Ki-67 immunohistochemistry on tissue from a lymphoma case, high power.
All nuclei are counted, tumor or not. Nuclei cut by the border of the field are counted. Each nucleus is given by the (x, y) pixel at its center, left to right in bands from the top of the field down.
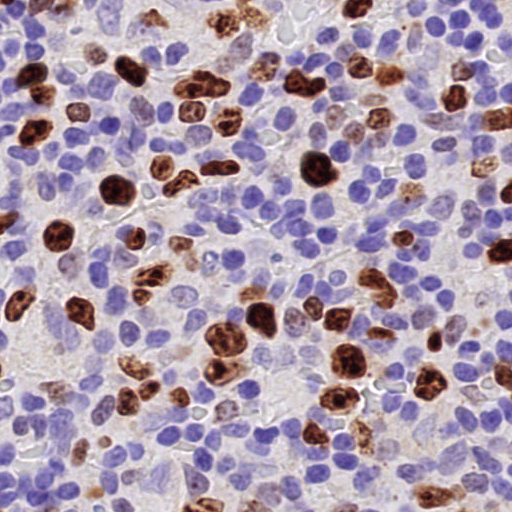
32% of the counted nuclei are positive (98 of 303).
Positive:
(6, 1) (39, 5) (61, 10) (94, 53) (153, 19) (223, 22) (234, 52) (252, 17) (343, 50) (356, 7)
(414, 37) (30, 74) (42, 94) (77, 111) (130, 70) (141, 109) (191, 111) (201, 85) (227, 121) (264, 66)
(303, 83) (334, 69) (334, 117) (340, 92) (359, 65) (372, 99) (379, 118) (388, 75) (443, 120) (454, 98)
(461, 71) (498, 118) (34, 131) (116, 190) (161, 167) (180, 182) (215, 163) (316, 135) (317, 169) (353, 131)
(379, 139) (409, 190) (443, 143) (484, 166) (7, 219) (58, 235) (136, 239) (179, 243) (402, 238) (500, 251)
(506, 193) (17, 304) (70, 263) (81, 311) (124, 258) (141, 295) (152, 274) (190, 259) (252, 293) (261, 318)
(313, 307) (337, 318) (370, 278) (384, 296) (423, 316) (481, 298) (135, 367) (220, 370) (225, 338) (295, 322)
(348, 361) (379, 332) (429, 383) (434, 340) (454, 329) (503, 375) (20, 425) (57, 391) (103, 410) (104, 441)
(127, 401) (148, 388) (179, 396) (226, 410) (313, 433) (339, 398) (361, 436) (473, 392) (78, 451) (93, 492)
(122, 505) (128, 476) (195, 480) (203, 505) (256, 506) (269, 493) (433, 496) (458, 492)
Negative:
(1, 62) (11, 47) (16, 9) (31, 27) (33, 51) (89, 3) (109, 15) (131, 30) (150, 56) (174, 52)
(272, 4) (294, 58) (315, 61) (327, 34) (362, 37) (387, 42) (416, 6) (429, 57) (435, 26) (449, 2)
(454, 38) (458, 19) (473, 40) (476, 4) (486, 12) (494, 20) (504, 40) (9, 86) (11, 112) (64, 76)
(77, 90) (102, 84) (109, 125) (164, 112) (250, 95) (284, 118) (319, 104) (418, 78) (419, 98) (471, 124)
(480, 66) (484, 96) (485, 80) (506, 92) (6, 130) (15, 188) (24, 153) (46, 185) (50, 151) (65, 182)
(70, 162) (75, 137) (95, 158) (124, 157) (136, 138) (146, 191) (156, 144) (176, 146) (197, 135) (248, 151)
(250, 133) (282, 185) (340, 150) (358, 191) (362, 153) (370, 173) (384, 187) (404, 135) (415, 165) (482, 144)
(506, 153) (9, 203) (14, 248) (93, 207) (102, 252) (123, 232) (154, 232) (193, 229) (202, 197) (206, 213)
(228, 224) (229, 193) (252, 197) (269, 210) (285, 222) (292, 203) (299, 227) (307, 248) (322, 205) (327, 234)
(372, 242) (376, 222) (402, 254) (403, 206) (421, 249) (422, 227) (440, 207) (465, 230) (472, 211) (472, 250)
(486, 193) (486, 236) (492, 218) (507, 213) (1, 296) (24, 273) (98, 274) (115, 300) (146, 315) (181, 295)
(194, 319) (209, 262) (232, 258) (235, 314) (261, 276) (275, 257) (276, 289) (303, 285) (322, 288) (336, 277)
(339, 295) (376, 312) (401, 272) (412, 292) (430, 283) (444, 296) (504, 318) (2, 340) (60, 325) (91, 382)
(93, 363) (102, 341) (128, 332) (157, 337) (169, 376) (261, 356) (286, 356) (310, 354) (312, 382) (358, 325)
(380, 344) (393, 371) (395, 322) (411, 354) (464, 372) (469, 346) (486, 357) (504, 351) (5, 406) (6, 384)
(31, 402) (38, 424) (59, 421) (66, 440) (79, 401) (168, 434) (173, 413) (193, 432) (202, 392) (213, 439)
(236, 429) (248, 388) (256, 447) (265, 433) (291, 427) (296, 446) (316, 413) (334, 424) (344, 441) (390, 402)
(394, 387) (409, 410) (425, 429) (451, 428) (466, 418) (490, 419) (496, 443) (505, 407) (6, 452) (6, 479)
(6, 499) (23, 482) (36, 497) (43, 479) (57, 464) (67, 490) (98, 508) (109, 480) (113, 457) (135, 449)
(154, 478) (201, 459) (225, 463) (242, 475) (290, 487) (316, 474) (317, 452) (345, 460) (365, 475) (387, 449)
(411, 472) (453, 456) (474, 482) (486, 460) (502, 487)